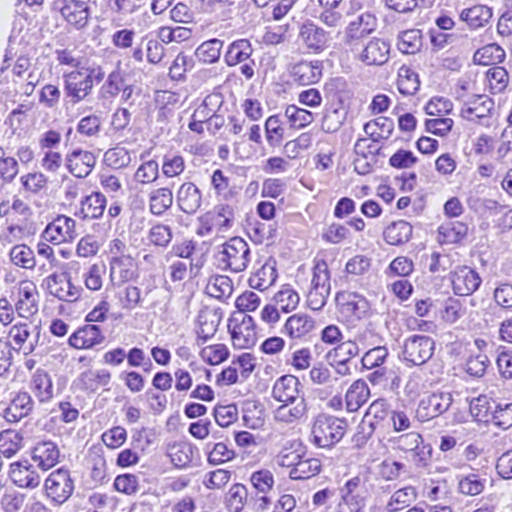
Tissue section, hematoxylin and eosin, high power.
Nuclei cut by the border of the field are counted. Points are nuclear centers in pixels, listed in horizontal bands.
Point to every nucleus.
(32, 2) (63, 56) (75, 13) (123, 38) (138, 53) (154, 51) (160, 5) (165, 34) (181, 12) (181, 33)
(209, 49) (238, 51) (261, 2) (275, 32) (282, 8) (312, 35) (329, 3) (329, 17) (361, 25) (375, 51)
(400, 4) (409, 41) (440, 38) (444, 21) (476, 15) (489, 54) (505, 23) (26, 74) (48, 95) (77, 84)
(88, 124) (110, 85) (120, 118) (127, 91) (165, 97) (178, 66) (195, 126) (208, 106) (218, 121) (247, 70)
(252, 108) (297, 116) (305, 71) (310, 97) (336, 111) (379, 103) (379, 127) (407, 80) (407, 121) (438, 105)
(438, 125) (461, 86) (479, 105) (496, 79) (509, 117) (8, 169) (24, 153) (33, 180) (49, 138) (51, 160)
(71, 189) (80, 163) (111, 182) (116, 157) (146, 171) (173, 167) (219, 180) (223, 151) (251, 189) (254, 132)
(272, 187) (273, 130) (275, 164) (297, 144) (307, 182) (321, 161) (365, 163) (366, 146) (403, 158) (405, 180)
(426, 144) (445, 163) (483, 143) (485, 169) (503, 148) (507, 182) (4, 208) (21, 207) (22, 255) (43, 249)
(59, 229) (64, 253) (87, 246) (93, 204) (114, 210) (116, 245) (160, 200) (160, 234) (186, 248) (188, 197)
(204, 224) (222, 215) (236, 253) (253, 228) (265, 208) (335, 232) (343, 207) (355, 222) (370, 208) (386, 192)
(397, 232) (402, 202) (451, 231) (452, 207) (5, 311) (27, 299) (61, 286) (92, 278) (98, 312) (122, 268)
(133, 293) (177, 270) (219, 286) (247, 301) (264, 275) (269, 313) (287, 299) (319, 286) (351, 305) (358, 265)
(401, 265) (402, 289) (423, 306) (450, 308) (464, 281) (503, 294) (4, 358) (17, 335) (29, 363) (58, 327)
(85, 381) (86, 337) (102, 376) (115, 355) (133, 381) (135, 356) (160, 355) (162, 380) (182, 379) (208, 321)
(214, 353) (227, 376) (241, 329) (246, 364) (273, 344) (298, 324) (301, 358) (319, 373) (331, 333) (342, 355)
(374, 356) (376, 374) (393, 327) (418, 348) (420, 324) (476, 364) (504, 363) (506, 329) (9, 441) (18, 406)
(41, 384) (68, 410) (113, 435) (132, 413) (142, 438) (157, 401) (195, 409) (199, 428) (202, 392) (225, 414)
(244, 438) (252, 414) (285, 387) (291, 408) (327, 429) (335, 401) (356, 395) (372, 416) (399, 419) (409, 440)
(433, 405) (447, 442) (481, 407) (502, 415) (11, 499) (22, 473) (35, 507) (45, 453) (59, 484) (98, 462)
(98, 500) (126, 483) (127, 458) (178, 483) (180, 453) (184, 504) (217, 477) (220, 454) (236, 497) (262, 479)
(265, 499) (285, 503) (291, 452) (306, 468) (321, 494) (349, 486) (391, 468) (402, 497) (415, 509) (423, 454)
(438, 488) (439, 508) (471, 450) (472, 484) (485, 508) (504, 465)
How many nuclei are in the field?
The field holds 226 nuclei.